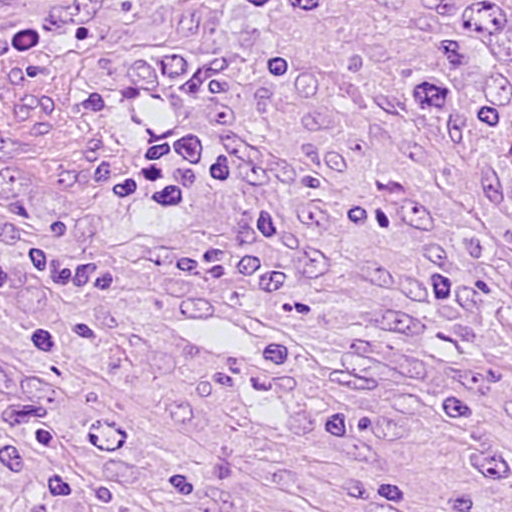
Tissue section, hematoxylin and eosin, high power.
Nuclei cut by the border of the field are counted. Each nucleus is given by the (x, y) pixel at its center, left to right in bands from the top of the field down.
Nuclei:
(3, 45) (24, 39) (72, 13) (81, 32) (126, 5) (187, 23) (258, 1) (304, 3) (353, 63) (428, 23)
(439, 6) (451, 53) (484, 18) (502, 45) (15, 75) (20, 112) (30, 100) (37, 70) (46, 103) (93, 102)
(128, 92) (141, 74) (172, 65) (204, 73) (217, 86) (220, 112) (262, 97) (277, 65) (306, 84) (317, 120)
(384, 104) (429, 95) (455, 125) (487, 115) (497, 88) (17, 180) (39, 128) (67, 177) (84, 176) (94, 144)
(102, 171) (124, 187) (151, 172) (156, 151) (184, 176) (188, 148) (219, 168) (238, 147) (256, 176) (276, 166)
(309, 181) (310, 152) (334, 160) (357, 146) (388, 186) (412, 150) (490, 184) (8, 233) (18, 209) (57, 227)
(86, 226) (161, 254) (168, 195) (212, 254) (244, 233) (264, 223) (288, 239) (313, 215) (356, 213) (380, 217)
(413, 213) (434, 253) (472, 246) (2, 275) (17, 277) (31, 299) (36, 257) (59, 272) (83, 272) (103, 281)
(175, 286) (185, 263) (196, 308) (215, 270) (247, 264) (271, 280) (286, 306) (301, 307) (310, 261) (373, 273)
(413, 288) (440, 285) (448, 312) (468, 298) (482, 286) (42, 339) (82, 330) (161, 361) (189, 351) (221, 378)
(232, 365) (260, 383) (275, 353) (285, 382) (352, 379) (389, 357) (396, 321) (463, 332) (465, 377) (494, 374)
(6, 384) (34, 400) (42, 436) (91, 397) (107, 434) (181, 410) (204, 388) (300, 422) (336, 424) (362, 422)
(386, 428) (406, 404) (456, 406) (508, 407) (10, 458) (39, 508) (57, 485) (104, 493) (120, 470) (180, 483)
(220, 498) (221, 470) (285, 477) (355, 488) (362, 452) (382, 508) (390, 492) (460, 502) (489, 464)
The field holds 139 nuclei.